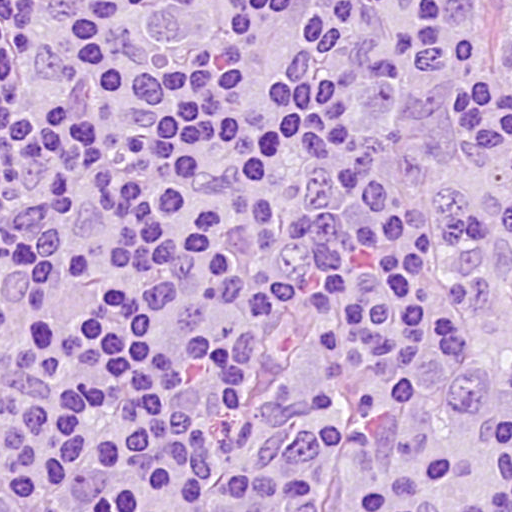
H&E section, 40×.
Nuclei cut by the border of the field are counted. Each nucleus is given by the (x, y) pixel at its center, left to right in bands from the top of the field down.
Nuclei:
(4, 8), (19, 41), (22, 12), (46, 62), (60, 8), (83, 28), (89, 53), (103, 8), (117, 38), (135, 53)
(158, 60), (163, 25), (200, 58), (231, 53), (236, 2), (239, 23), (256, 2), (278, 4), (312, 28), (327, 39)
(342, 9), (402, 42), (427, 8), (427, 34), (429, 58), (456, 9), (462, 49), (3, 116), (4, 64), (7, 92)
(55, 115), (67, 71), (76, 98), (103, 111), (110, 79), (141, 116), (146, 88), (166, 126), (173, 79), (187, 110)
(198, 78), (209, 103), (229, 78), (252, 117), (279, 93), (289, 124), (297, 66), (301, 95), (312, 120), (324, 90)
(334, 109), (345, 78), (379, 98), (382, 67), (431, 99), (460, 101), (469, 118), (480, 93), (504, 102), (506, 123)
(4, 144), (5, 158), (9, 173), (20, 129), (31, 149), (31, 173), (49, 138), (58, 184), (69, 156), (82, 131)
(90, 155), (102, 179), (109, 139), (129, 191), (134, 144), (162, 148), (184, 165), (189, 133), (202, 180), (206, 129)
(227, 128), (243, 144), (253, 168), (268, 142), (313, 144), (317, 189), (336, 134), (347, 177), (363, 162), (393, 136)
(408, 166), (473, 152), (488, 138), (3, 251), (6, 235), (9, 193), (22, 254), (29, 218), (47, 242), (60, 204)
(86, 218), (106, 199), (121, 209), (127, 236), (141, 210), (150, 231), (163, 251), (170, 200), (195, 242), (206, 219)
(236, 238), (239, 204), (261, 210), (264, 238), (299, 226), (323, 228), (365, 236), (373, 195), (392, 227), (413, 217)
(421, 242), (449, 201), (452, 229), (475, 227), (489, 203), (507, 218), (1, 317), (15, 285), (35, 297), (40, 271)
(77, 265), (98, 310), (113, 297), (119, 256), (129, 306), (141, 258), (159, 294), (182, 265), (190, 316), (208, 292)
(217, 263), (230, 287), (259, 276), (259, 303), (281, 290), (293, 259), (319, 301), (325, 256), (333, 283), (352, 313)
(361, 258), (365, 282), (378, 313), (387, 262), (397, 284), (411, 263), (411, 314), (420, 294), (456, 293), (467, 261)
(477, 293), (501, 256), (25, 358), (26, 383), (40, 333), (49, 365), (70, 344), (89, 356), (90, 328), (111, 343)
(116, 365), (137, 350), (139, 324), (140, 380), (160, 361), (170, 378), (191, 370), (196, 346), (218, 356), (231, 374)
(243, 346), (327, 339), (332, 369), (353, 356), (367, 335), (379, 366), (382, 346), (406, 353), (412, 334), (443, 325)
(451, 344), (7, 404), (13, 438), (34, 418), (66, 423), (71, 400), (91, 394), (129, 409), (136, 439), (150, 403)
(157, 427), (178, 422), (196, 439), (229, 397), (243, 434), (271, 413), (295, 408), (300, 447), (320, 400), (329, 434)
(356, 437), (364, 404), (384, 443), (401, 390), (402, 447), (468, 390), (486, 428), (503, 431), (21, 485), (25, 455)
(53, 470), (71, 448), (87, 484), (102, 506), (106, 452), (126, 501), (141, 460), (158, 477), (177, 452), (190, 489)
(199, 466), (237, 485), (263, 485), (269, 449), (294, 487), (307, 507), (371, 501), (403, 486), (425, 507), (437, 468)
(461, 467), (471, 508), (500, 499), (504, 465)
The field holds 244 nuclei.